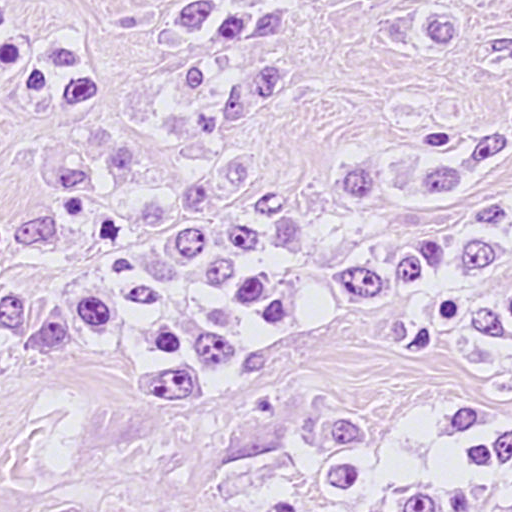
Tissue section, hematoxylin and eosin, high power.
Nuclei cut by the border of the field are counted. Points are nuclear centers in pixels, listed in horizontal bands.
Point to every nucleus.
(1, 16) (8, 52) (62, 57) (127, 21) (194, 13) (229, 27) (265, 25) (440, 31) (498, 44) (36, 79)
(79, 89) (194, 77) (206, 122) (232, 104) (266, 80) (72, 177) (122, 157) (236, 173) (358, 182) (435, 138)
(440, 179) (488, 145) (34, 230) (72, 205) (108, 229) (190, 242) (195, 196) (244, 237) (269, 203) (431, 253)
(477, 254) (490, 214) (11, 311) (92, 310) (121, 264) (142, 294) (219, 271) (249, 290) (273, 310) (361, 281)
(408, 268) (447, 308) (49, 334) (167, 341) (213, 347) (253, 362) (418, 340) (486, 321) (171, 384) (264, 404)
(343, 430) (463, 418) (503, 446) (283, 507) (342, 475) (419, 503) (458, 501) (479, 454)
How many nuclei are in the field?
The field holds 58 nuclei.